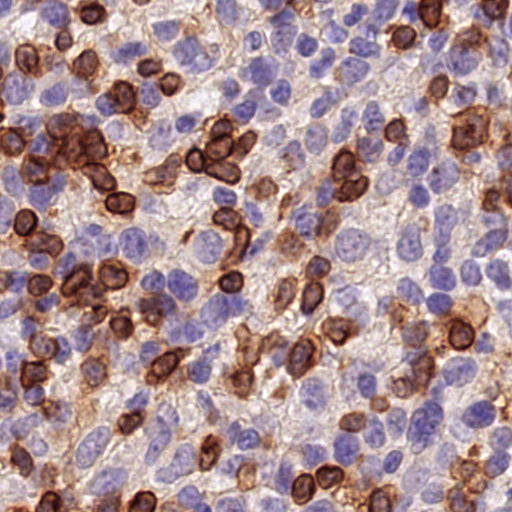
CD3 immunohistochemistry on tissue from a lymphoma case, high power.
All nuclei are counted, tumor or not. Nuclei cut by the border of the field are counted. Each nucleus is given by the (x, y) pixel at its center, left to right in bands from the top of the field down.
Positive:
(26, 57) (62, 40) (85, 63) (92, 12) (141, 2) (403, 36) (428, 11) (471, 36) (495, 7) (60, 124)
(122, 95) (148, 66) (170, 82) (438, 85) (12, 142) (34, 168) (67, 152) (94, 143) (98, 175) (169, 170)
(195, 160) (219, 139) (224, 171) (247, 140) (266, 188) (343, 164) (353, 188) (394, 129) (469, 129) (25, 221)
(44, 242) (120, 201) (232, 248) (491, 198) (39, 284) (75, 281) (94, 315) (113, 275) (150, 311) (285, 293)
(312, 297) (316, 266) (35, 370) (49, 347) (92, 371) (120, 326) (164, 363) (301, 354) (339, 328) (460, 334)
(128, 421) (352, 421) (379, 403) (402, 387) (21, 458) (49, 501) (109, 504) (142, 501) (209, 451) (246, 475)
(302, 488) (328, 475) (378, 500) (459, 500)
35% of the counted nuclei are positive (64 positive).